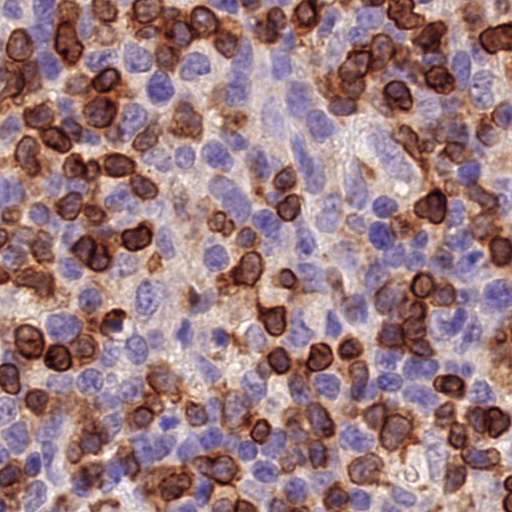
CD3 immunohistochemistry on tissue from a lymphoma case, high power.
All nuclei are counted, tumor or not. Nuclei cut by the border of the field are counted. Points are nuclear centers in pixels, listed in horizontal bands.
51% of the counted nuclei are positive (107 positive).
Positive:
(27, 39), (67, 43), (68, 9), (102, 10), (104, 34), (146, 9), (148, 30), (167, 56), (181, 33), (203, 20)
(224, 46), (250, 5), (276, 17), (306, 13), (381, 50), (403, 14), (429, 35), (496, 38), (11, 86), (38, 116)
(76, 83), (99, 111), (105, 79), (186, 121), (234, 119), (341, 106), (353, 88), (354, 65), (397, 94), (439, 79)
(502, 114), (28, 154), (55, 139), (71, 129), (73, 166), (92, 168), (117, 164), (142, 186), (147, 137), (281, 183)
(409, 142), (455, 151), (460, 131), (485, 132), (2, 236), (12, 215), (41, 252), (69, 205), (82, 247), (94, 213)
(136, 237), (216, 221), (244, 236), (288, 207), (403, 224), (438, 208), (481, 226), (482, 197), (499, 250), (3, 276)
(35, 281), (99, 261), (247, 269), (272, 318), (286, 277), (391, 294), (417, 309), (422, 284), (445, 295), (9, 378)
(28, 340), (58, 358), (84, 348), (113, 320), (280, 359), (319, 356), (349, 348), (358, 379), (391, 334), (413, 328)
(47, 392), (92, 442), (143, 415), (195, 414), (235, 409), (320, 419), (374, 415), (394, 431), (444, 410), (450, 385)
(457, 434), (477, 418), (496, 421), (9, 475), (73, 452), (175, 483), (202, 464), (222, 505), (223, 468), (244, 505)
(317, 453), (336, 498), (365, 469), (453, 477), (480, 457), (506, 502), (507, 483)